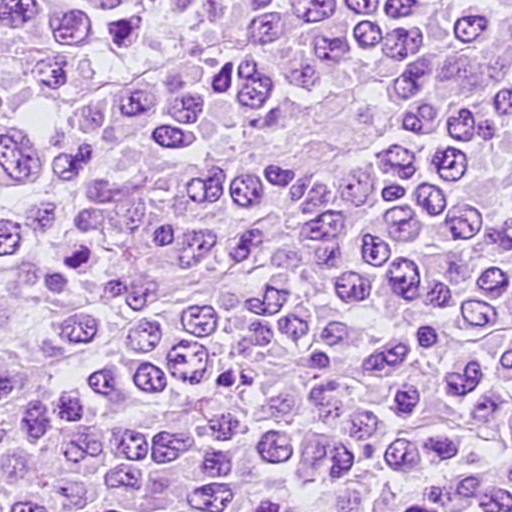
H&E section, 40×.
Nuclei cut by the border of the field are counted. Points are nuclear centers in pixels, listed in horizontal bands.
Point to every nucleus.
(16, 11); (69, 26); (104, 3); (119, 30); (183, 3); (215, 10); (259, 3); (265, 28); (313, 9); (330, 48)
(362, 5); (367, 33); (395, 43); (398, 7); (414, 39); (468, 27); (50, 71); (90, 117); (136, 101); (174, 82)
(187, 107); (223, 77); (247, 69); (255, 91); (271, 116); (303, 73); (408, 81); (412, 121); (427, 111); (460, 125)
(503, 100); (12, 158); (30, 154); (64, 167); (81, 156); (101, 191); (168, 135); (196, 188); (215, 182); (245, 189)
(277, 174); (300, 186); (356, 187); (399, 156); (406, 172); (450, 163); (485, 128); (8, 237); (41, 215); (88, 219)
(127, 215); (163, 234); (196, 246); (239, 252); (251, 238); (316, 198); (325, 225); (327, 255); (374, 250); (392, 192)
(401, 223); (431, 198); (463, 221); (491, 235); (506, 234); (27, 271); (54, 281); (78, 256); (115, 287); (139, 295)
(227, 300); (267, 300); (284, 258); (352, 287); (404, 277); (438, 295); (477, 311); (491, 279); (50, 347); (79, 327)
(102, 381); (144, 335); (149, 378); (187, 361); (199, 320); (226, 377); (245, 345); (246, 379); (261, 332); (292, 326)
(318, 360); (333, 332); (374, 362); (396, 353); (425, 334); (463, 379); (506, 359); (4, 387); (35, 417); (69, 408)
(87, 443); (132, 445); (169, 445); (223, 425); (273, 447); (280, 404); (322, 390); (330, 409); (362, 425); (405, 397)
(441, 446); (485, 405); (12, 466); (26, 507); (71, 489); (72, 452); (123, 476); (159, 484); (209, 497); (215, 463)
(267, 506); (315, 451); (340, 460); (348, 499); (401, 455); (416, 508); (438, 495); (468, 485); (495, 500); (510, 473)
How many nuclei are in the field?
The field holds 130 nuclei.